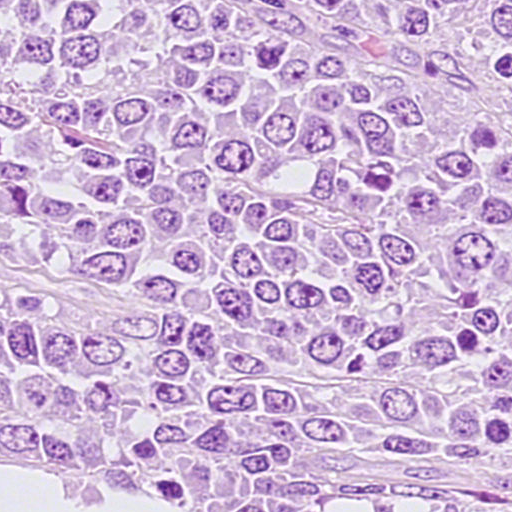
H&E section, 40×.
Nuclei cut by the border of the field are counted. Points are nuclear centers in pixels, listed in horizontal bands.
Nuclei:
(28, 9) (36, 49) (78, 15) (79, 50) (184, 17) (197, 51) (219, 20) (231, 54) (271, 54) (275, 2)
(281, 20) (326, 1) (339, 38) (406, 56) (414, 20) (444, 63) (502, 20) (10, 117) (64, 112) (92, 112)
(130, 110) (169, 99) (185, 76) (221, 89) (292, 70) (327, 97) (329, 66) (358, 93) (372, 125) (387, 83)
(403, 110) (462, 83) (504, 65) (12, 170) (71, 140) (96, 158) (107, 188) (139, 170) (189, 134) (192, 180)
(234, 156) (279, 128) (317, 138) (322, 184) (342, 184) (377, 180) (380, 146) (454, 163) (482, 137) (505, 169)
(19, 199) (55, 206) (84, 230) (123, 232) (159, 193) (166, 218) (216, 221) (230, 202) (256, 210) (277, 229)
(282, 203) (357, 242) (396, 248) (421, 201) (473, 250) (495, 211) (27, 302) (102, 265) (158, 288) (185, 260)
(235, 302) (245, 263) (267, 291) (284, 257) (302, 294) (338, 293) (369, 276) (468, 299) (484, 319) (21, 340)
(58, 348) (101, 348) (136, 326) (171, 328) (171, 362) (200, 340) (245, 363) (276, 327) (325, 346) (352, 324)
(355, 363) (383, 336) (388, 358) (434, 350) (466, 339) (499, 371) (18, 437) (36, 397) (55, 447) (63, 394)
(98, 396) (168, 433) (169, 392) (212, 438) (230, 398) (277, 400) (281, 428) (321, 429) (397, 403) (405, 444)
(431, 404) (463, 423) (496, 429) (503, 403) (88, 450) (117, 477) (143, 448) (169, 488) (199, 471) (249, 508)
(254, 462) (263, 484) (278, 452) (284, 508) (299, 488) (360, 488) (420, 490) (423, 471) (461, 450) (488, 496)
(506, 482)
The field holds 131 nuclei.